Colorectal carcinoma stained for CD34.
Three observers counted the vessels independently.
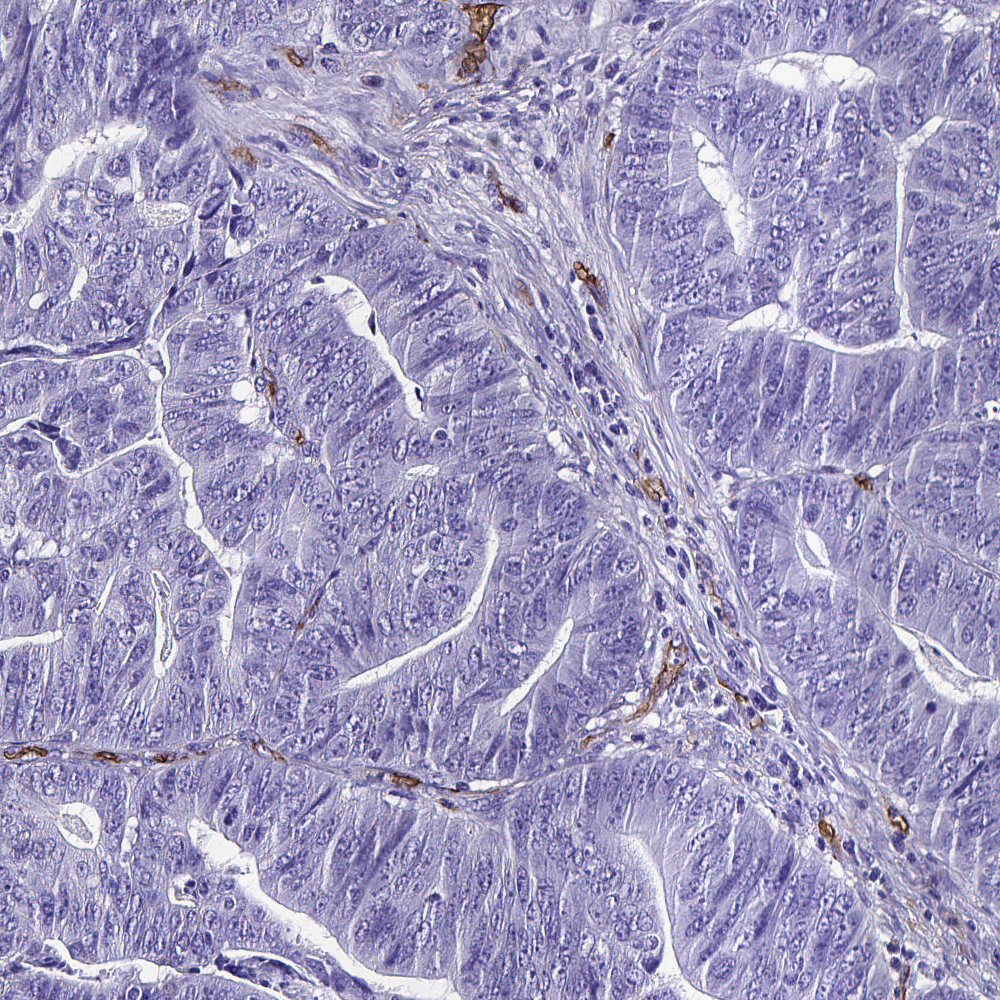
Vessel count, median: 19
Range across observers: 12 to 24
Microvessel density: about 80 per mm²